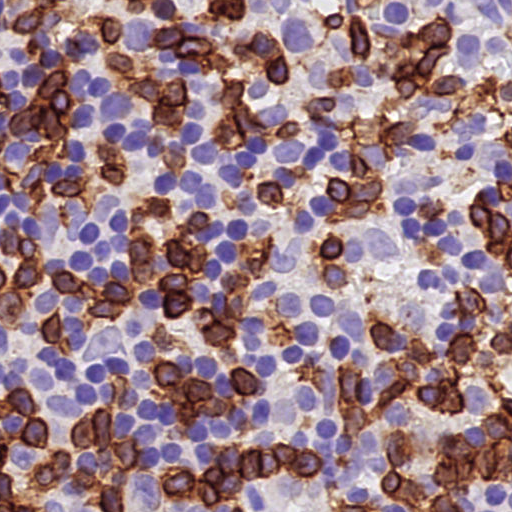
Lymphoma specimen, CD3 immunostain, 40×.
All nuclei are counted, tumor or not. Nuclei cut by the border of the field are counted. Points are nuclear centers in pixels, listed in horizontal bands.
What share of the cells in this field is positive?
33%: 90 of 271.
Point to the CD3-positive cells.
(27, 20), (111, 31), (118, 62), (162, 8), (167, 37), (192, 46), (227, 7), (262, 42), (333, 20), (358, 37)
(431, 58), (435, 31), (20, 122), (51, 123), (52, 83), (61, 100), (146, 89), (168, 114), (174, 92), (231, 94)
(245, 123), (278, 70), (319, 104), (407, 87), (448, 85), (507, 90), (31, 176), (66, 188), (111, 173), (286, 129)
(336, 188), (358, 167), (369, 191), (399, 133), (505, 190), (8, 240), (26, 247), (139, 251), (175, 253), (197, 220)
(269, 192), (330, 247), (479, 214), (497, 225), (1, 279), (10, 305), (27, 276), (64, 282), (104, 309), (115, 291)
(174, 281), (175, 303), (196, 257), (470, 301), (52, 329), (166, 374), (216, 332), (243, 381), (381, 334), (409, 369)
(462, 347), (501, 342), (21, 400), (34, 432), (81, 432), (101, 427), (196, 390), (348, 384), (356, 417), (429, 394)
(496, 425), (507, 404), (3, 508), (4, 485), (45, 475), (61, 458), (110, 500), (125, 451), (179, 482), (208, 494)
(213, 474), (229, 458), (231, 484), (251, 463), (269, 464), (284, 452), (305, 463), (391, 480), (396, 449), (444, 505)
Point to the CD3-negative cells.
(1, 5), (17, 55), (41, 38), (49, 57), (51, 19), (72, 50), (84, 41), (137, 33), (166, 57), (189, 26)
(257, 4), (280, 4), (296, 35), (339, 45), (349, 6), (385, 30), (395, 12), (433, 2), (449, 10), (467, 43)
(488, 9), (494, 44), (506, 4), (2, 121), (9, 79), (15, 100), (31, 75), (78, 82), (82, 115), (97, 86)
(115, 104), (141, 123), (187, 67), (195, 110), (258, 88), (272, 115), (317, 75), (361, 75), (426, 105), (469, 126)
(0, 182), (15, 151), (30, 136), (53, 172), (72, 172), (75, 150), (113, 132), (134, 140), (156, 146), (164, 183)
(190, 132), (190, 181), (203, 152), (230, 174), (244, 159), (256, 144), (283, 176), (288, 151), (312, 157), (327, 140)
(340, 159), (373, 155), (422, 141), (463, 152), (503, 170), (3, 202), (12, 218), (20, 200), (30, 227), (72, 206)
(75, 225), (88, 233), (101, 249), (104, 207), (118, 221), (120, 242), (204, 196), (209, 232), (225, 251), (237, 228)
(245, 203), (259, 228), (302, 221), (321, 205), (352, 249), (378, 243), (403, 206), (409, 227), (434, 227), (449, 244)
(455, 218), (490, 195), (46, 300), (53, 265), (71, 304), (79, 261), (97, 275), (118, 270), (149, 298), (199, 292)
(211, 269), (217, 303), (262, 290), (280, 261), (286, 304), (321, 305), (334, 276), (428, 278), (447, 311), (449, 273)
(474, 258), (491, 282), (495, 313), (2, 341), (12, 379), (18, 364), (27, 327), (39, 378), (47, 353), (64, 368)
(74, 331), (94, 372), (102, 342), (116, 365), (132, 326), (140, 379), (143, 350), (184, 363), (205, 366), (250, 343)
(252, 325), (265, 365), (291, 353), (306, 333), (338, 347), (351, 324), (384, 374), (434, 374), (445, 331), (466, 324)
(11, 423), (62, 403), (84, 393), (106, 393), (122, 423), (128, 399), (144, 433), (146, 408), (166, 414), (196, 430)
(219, 428), (223, 385), (237, 418), (260, 412), (283, 410), (298, 439), (305, 397), (325, 427), (329, 388), (343, 443)
(362, 391), (366, 441), (395, 413), (474, 435), (475, 398), (22, 455), (54, 507), (86, 462), (104, 462), (145, 490)
(148, 456), (171, 451), (203, 451), (254, 497), (323, 449), (329, 469), (357, 494), (375, 464), (392, 508), (426, 484)
(495, 493)